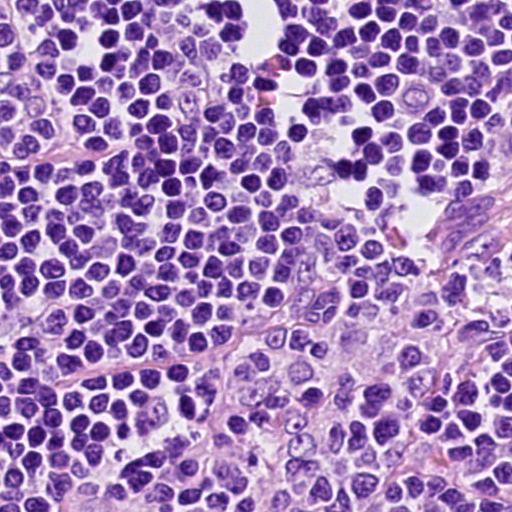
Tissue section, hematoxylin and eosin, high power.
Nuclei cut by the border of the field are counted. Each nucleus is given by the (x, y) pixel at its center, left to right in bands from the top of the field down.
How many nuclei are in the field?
The field holds 397 nuclei.
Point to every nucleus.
(5, 35) (15, 60) (26, 5) (44, 14) (47, 47) (51, 28) (58, 3) (67, 13) (67, 38) (77, 3)
(82, 22) (98, 8) (108, 37) (108, 61) (111, 16) (113, 0) (123, 53) (130, 8) (133, 31) (140, 63)
(147, 17) (151, 41) (165, 2) (165, 16) (167, 62) (182, 19) (188, 47) (199, 31) (209, 48) (214, 11)
(230, 32) (232, 10) (285, 7) (288, 47) (296, 32) (313, 13) (316, 46) (319, 0) (326, 25) (344, 37)
(360, 9) (360, 50) (369, 31) (379, 60) (385, 12) (389, 1) (391, 39) (407, 20) (407, 63) (412, 44)
(419, 4) (429, 22) (433, 46) (449, 37) (452, 61) (457, 1) (474, 46) (480, 12) (495, 36) (502, 57)
(506, 22) (5, 81) (6, 110) (20, 91) (34, 81) (35, 105) (43, 127) (46, 68) (65, 81) (81, 95)
(82, 122) (84, 72) (99, 107) (104, 83) (112, 127) (118, 70) (126, 90) (138, 107) (149, 83) (158, 124)
(163, 102) (188, 104) (191, 78) (214, 112) (225, 77) (226, 122) (235, 94) (239, 73) (242, 110) (263, 116)
(264, 83) (306, 65) (311, 109) (324, 101) (336, 67) (339, 82) (340, 104) (346, 120) (360, 69) (365, 93)
(382, 109) (386, 83) (415, 97) (434, 116) (437, 73) (453, 86) (459, 102) (459, 116) (472, 86) (479, 108)
(480, 70) (494, 119) (495, 89) (4, 166) (5, 186) (6, 134) (20, 150) (21, 174) (30, 143) (43, 170)
(62, 175) (85, 167) (91, 189) (95, 143) (117, 169) (135, 128) (139, 161) (143, 142) (147, 177) (153, 154)
(164, 167) (167, 142) (171, 186) (187, 149) (188, 132) (190, 180) (191, 165) (203, 150) (208, 176) (209, 134)
(223, 147) (237, 165) (246, 131) (251, 182) (262, 162) (266, 135) (276, 177) (282, 151) (297, 132) (343, 168)
(359, 169) (361, 134) (372, 153) (387, 186) (392, 140) (395, 164) (419, 132) (421, 161) (427, 182) (438, 165)
(447, 133) (448, 149) (459, 165) (462, 191) (473, 140) (480, 169) (5, 207) (7, 249) (11, 224) (27, 194)
(30, 239) (31, 211) (54, 214) (57, 232) (66, 193) (68, 247) (73, 218) (83, 233) (91, 205) (96, 221)
(105, 247) (109, 200) (124, 222) (128, 197) (129, 240) (139, 227) (143, 204) (146, 244) (164, 253) (170, 232)
(175, 209) (193, 238) (196, 214) (214, 200) (216, 235) (228, 247) (239, 214) (264, 197) (267, 243) (268, 220)
(286, 203) (290, 255) (292, 234) (304, 215) (324, 245) (331, 223) (345, 236) (371, 248) (373, 197) (383, 216)
(396, 238) (451, 241) (453, 209) (473, 222) (480, 206) (480, 242) (5, 279) (10, 295) (25, 266) (29, 283)
(51, 268) (54, 288) (80, 258) (80, 288) (82, 313) (97, 271) (97, 303) (110, 291) (110, 316) (121, 307)
(124, 264) (138, 281) (141, 310) (148, 268) (157, 291) (166, 312) (168, 271) (185, 298) (187, 259) (191, 275)
(201, 312) (204, 287) (211, 267) (224, 288) (224, 312) (235, 267) (247, 289) (258, 265) (272, 297) (282, 272)
(303, 301) (306, 269) (312, 317) (326, 297) (329, 313) (348, 260) (354, 309) (358, 289) (363, 272) (370, 311)
(382, 273) (390, 292) (402, 264) (424, 318) (427, 298) (453, 288) (494, 269) (499, 317) (5, 371) (21, 360)
(27, 342) (40, 354) (50, 373) (56, 321) (68, 362) (74, 339) (93, 351) (95, 382) (97, 326) (113, 351)
(119, 331) (121, 380) (136, 345) (150, 377) (153, 327) (159, 352) (176, 372) (179, 330) (196, 341) (211, 372)
(221, 333) (244, 371) (260, 360) (276, 337) (299, 339) (299, 371) (319, 349) (346, 380) (352, 340) (388, 368)
(408, 355) (421, 381) (446, 382) (475, 326) (486, 336) (497, 349) (499, 382) (507, 367) (4, 405) (14, 430)
(28, 385) (29, 409) (35, 435) (46, 395) (53, 417) (55, 439) (72, 399) (79, 422) (79, 441) (98, 430)
(99, 402) (118, 409) (122, 430) (140, 396) (153, 413) (176, 446) (187, 406) (203, 414) (206, 391) (221, 439)
(235, 423) (259, 417) (263, 393) (295, 423) (300, 445) (311, 396) (336, 437) (342, 398) (357, 435) (370, 409)
(376, 392) (386, 429) (403, 403) (431, 424) (436, 403) (453, 431) (466, 392) (469, 418) (483, 440) (495, 398)
(503, 426) (508, 402) (9, 507) (11, 493) (13, 476) (15, 450) (31, 461) (36, 505) (59, 459) (59, 482)
(79, 469) (87, 487) (93, 452) (118, 491) (120, 454) (128, 469) (140, 480) (151, 458) (162, 492) (165, 507)
(189, 466) (189, 495) (206, 484) (218, 500) (230, 476) (245, 505) (252, 459) (280, 500) (293, 466) (310, 466)
(321, 488) (340, 466) (343, 497) (364, 483) (369, 455) (390, 457) (393, 493) (398, 509) (414, 485) (435, 484)
(451, 496) (458, 452) (466, 508) (479, 461) (485, 485) (491, 506) (503, 472)